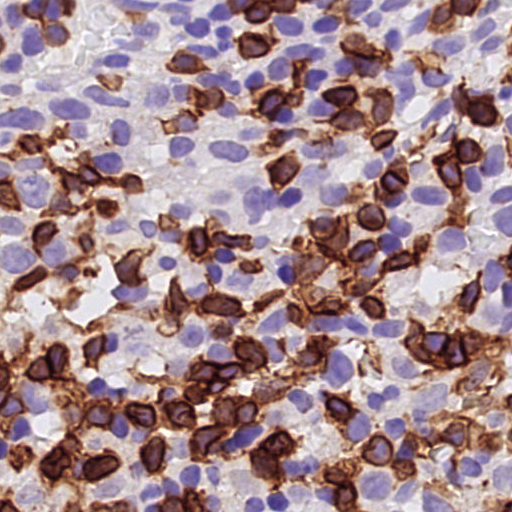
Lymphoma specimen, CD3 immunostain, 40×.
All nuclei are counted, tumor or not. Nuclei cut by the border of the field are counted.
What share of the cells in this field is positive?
About 38%, of roughly 210 counted.